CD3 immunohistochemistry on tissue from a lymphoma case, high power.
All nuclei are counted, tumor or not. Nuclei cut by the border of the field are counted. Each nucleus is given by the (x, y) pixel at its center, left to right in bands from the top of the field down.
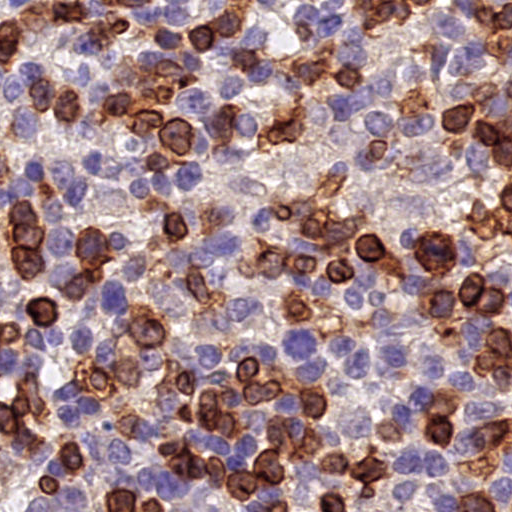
47% of the counted nuclei are positive (92 positive).
Positive:
(8, 39) (33, 19) (69, 11) (100, 35) (135, 2) (167, 39) (201, 37) (227, 22) (242, 59) (387, 11)
(419, 1) (485, 17) (500, 45) (505, 16) (41, 94) (66, 105) (117, 103) (146, 120) (163, 93) (167, 68)
(225, 122) (310, 71) (347, 78) (414, 101) (457, 117) (486, 91) (157, 161) (176, 135) (285, 131) (377, 148)
(487, 133) (504, 152) (23, 212) (27, 235) (91, 247) (174, 225) (339, 230) (368, 247) (437, 250) (477, 209)
(483, 226) (507, 198) (27, 261) (43, 310) (80, 283) (197, 285) (271, 263) (297, 307) (304, 263) (339, 270)
(442, 303) (470, 289) (491, 300) (9, 331) (98, 379) (147, 331) (184, 382) (246, 368) (486, 359) (501, 340)
(503, 377) (6, 419) (19, 405) (23, 439) (31, 393) (127, 423) (184, 412) (208, 403) (226, 424) (263, 391)
(275, 430) (294, 428) (313, 402) (387, 431) (439, 432) (442, 405) (496, 431) (49, 484) (70, 456) (121, 500)
(152, 505) (167, 448) (196, 466) (214, 470) (241, 485) (268, 465) (277, 507) (332, 502) (334, 464) (368, 469)
(474, 503) (478, 467)